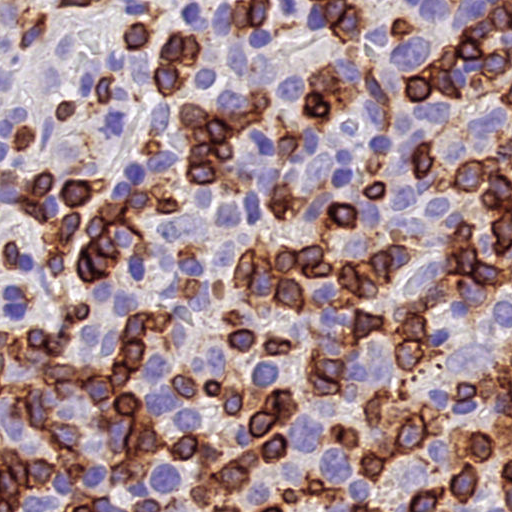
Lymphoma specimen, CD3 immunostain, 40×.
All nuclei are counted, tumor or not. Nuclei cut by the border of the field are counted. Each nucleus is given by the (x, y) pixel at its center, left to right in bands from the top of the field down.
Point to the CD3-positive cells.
(30, 35) (74, 2) (135, 35) (172, 48) (190, 49) (240, 16) (257, 13) (339, 13) (401, 27) (448, 58)
(469, 50) (480, 29) (493, 62) (500, 17) (64, 109) (102, 89) (166, 77) (192, 115) (311, 100) (320, 110)
(322, 78) (417, 88) (445, 83) (509, 96) (23, 138) (43, 184) (199, 151) (200, 134) (201, 172) (216, 129)
(223, 149) (286, 145) (374, 162) (374, 189) (422, 160) (469, 175) (490, 166) (501, 186) (10, 252) (35, 211)
(69, 226) (76, 193) (95, 227) (105, 245) (111, 211) (138, 200) (167, 205) (280, 193) (311, 255) (343, 214)
(398, 255) (464, 231) (490, 200) (503, 229) (56, 264) (81, 310) (84, 270) (95, 258) (190, 287) (232, 317)
(244, 265) (261, 281) (284, 261) (288, 292) (320, 270) (348, 278) (368, 289) (381, 263) (468, 259) (471, 291)
(486, 272) (2, 337) (35, 336) (61, 372) (119, 373) (133, 351) (135, 326) (159, 320) (242, 340) (270, 346)
(283, 346) (331, 368) (365, 323) (407, 353) (414, 326) (35, 408) (66, 435) (95, 389) (116, 435) (126, 404)
(147, 440) (182, 387) (185, 446) (212, 388) (233, 403) (261, 422) (274, 447) (284, 403) (325, 386) (335, 432)
(349, 437) (373, 410) (411, 432) (465, 391) (480, 445) (499, 402) (4, 505) (7, 482) (18, 472) (42, 471)
(82, 509) (105, 506) (119, 474) (146, 506) (199, 492) (208, 452) (231, 475) (247, 459) (272, 509) (289, 496)
(314, 485) (327, 495) (360, 508) (371, 464) (423, 502) (463, 483) (507, 470) (508, 498)
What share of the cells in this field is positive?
51% (128 positive).